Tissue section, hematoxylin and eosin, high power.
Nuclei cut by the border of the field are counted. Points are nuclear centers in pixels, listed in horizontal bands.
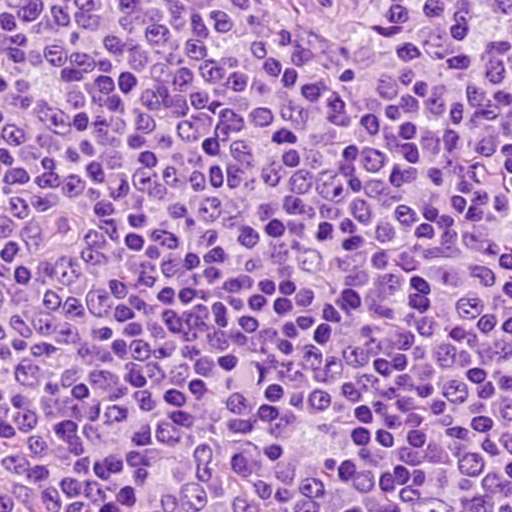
The field holds 378 nuclei.
Nuclei:
(6, 20) (12, 2) (14, 54) (17, 38) (30, 9) (34, 57) (54, 54) (59, 14) (74, 37) (81, 60)
(85, 4) (86, 20) (113, 44) (126, 22) (127, 4) (137, 57) (148, 15) (156, 33) (174, 57) (175, 13)
(194, 49) (197, 25) (220, 20) (230, 61) (240, 2) (254, 23) (257, 48) (283, 37) (300, 55) (325, 2)
(387, 30) (396, 13) (407, 50) (432, 7) (436, 42) (458, 31) (458, 61) (462, 15) (497, 46) (504, 5)
(1, 84) (17, 100) (22, 84) (53, 118) (70, 73) (75, 98) (79, 120) (98, 99) (99, 127) (103, 64)
(104, 84) (113, 101) (117, 125) (125, 81) (144, 123) (149, 99) (159, 71) (163, 93) (179, 105) (181, 78)
(198, 99) (201, 118) (210, 70) (212, 105) (230, 119) (236, 80) (261, 117) (271, 66) (288, 76) (294, 112)
(310, 90) (336, 109) (346, 75) (369, 122) (386, 86) (391, 111) (405, 76) (408, 103) (419, 88) (435, 99)
(455, 112) (474, 95) (486, 110) (494, 70) (502, 97) (4, 157) (6, 189) (12, 134) (15, 175) (29, 152)
(43, 139) (47, 179) (48, 163) (72, 153) (72, 185) (86, 147) (94, 171) (112, 160) (119, 189) (135, 140)
(147, 158) (147, 181) (164, 140) (169, 174) (187, 131) (196, 180) (210, 145) (215, 176) (221, 133) (233, 174)
(241, 153) (271, 172) (283, 136) (290, 158) (300, 180) (311, 157) (330, 185) (346, 167) (349, 152) (355, 183)
(371, 158) (374, 187) (390, 140) (395, 177) (406, 130) (409, 151) (409, 174) (429, 142) (434, 175) (449, 139)
(463, 185) (475, 172) (486, 145) (506, 148) (508, 164) (4, 225) (8, 251) (18, 207) (30, 233) (42, 201)
(61, 223) (92, 193) (94, 239) (103, 207) (107, 226) (133, 241) (135, 218) (151, 251) (163, 237) (176, 210)
(189, 223) (207, 237) (209, 208) (214, 254) (232, 220) (247, 236) (264, 210) (274, 227) (277, 252) (292, 204)
(296, 227) (307, 211) (323, 230) (328, 211) (346, 225) (352, 242) (360, 209) (383, 231) (404, 215) (424, 230)
(429, 212) (440, 251) (444, 220) (448, 236) (457, 202) (474, 213) (479, 197) (479, 243) (500, 202) (4, 272)
(19, 296) (21, 274) (45, 268) (50, 299) (66, 269) (72, 307) (92, 256) (97, 302) (118, 289) (122, 313)
(136, 302) (146, 273) (165, 295) (170, 264) (186, 277) (186, 294) (190, 260) (201, 309) (203, 294) (211, 273)
(219, 313) (231, 285) (235, 302) (245, 280) (250, 264) (256, 301) (266, 285) (281, 305) (286, 286) (303, 296)
(310, 260) (330, 313) (350, 297) (353, 261) (356, 278) (379, 259) (381, 289) (384, 311) (406, 262) (410, 317)
(418, 301) (419, 284) (449, 277) (468, 307) (481, 273) (505, 260) (507, 288) (2, 332) (4, 351) (18, 343)
(19, 325) (27, 373) (42, 348) (43, 322) (65, 333) (69, 376) (83, 349) (101, 332) (101, 379) (102, 355)
(118, 347) (132, 328) (134, 376) (139, 349) (154, 328) (154, 372) (164, 349) (171, 321) (179, 373) (189, 335)
(189, 351) (195, 322) (203, 366) (218, 339) (226, 361) (237, 337) (247, 323) (256, 345) (269, 334) (270, 362)
(284, 346) (289, 329) (290, 370) (304, 321) (309, 357) (321, 333) (329, 370) (354, 356) (365, 330) (368, 382)
(373, 345) (381, 366) (398, 361) (404, 339) (404, 381) (417, 351) (424, 325) (427, 369) (444, 354) (456, 332)
(463, 358) (472, 337) (476, 374) (484, 353) (486, 322) (501, 350) (505, 382) (507, 324) (5, 429) (20, 401)
(25, 420) (36, 445) (50, 387) (69, 435) (80, 391) (90, 431) (94, 412) (115, 413) (118, 392) (141, 435)
(144, 399) (167, 433) (174, 396) (180, 417) (196, 386) (236, 403) (239, 425) (266, 412) (272, 391) (279, 425)
(296, 399) (318, 399) (350, 391) (360, 436) (362, 413) (380, 407) (384, 438) (390, 392) (393, 420) (404, 404)
(413, 419) (416, 437) (423, 389) (437, 406) (446, 419) (454, 391) (456, 431) (475, 407) (482, 423) (486, 390)
(488, 446) (505, 407) (506, 441) (5, 503) (15, 463) (19, 490) (36, 473) (51, 499) (69, 486) (74, 507)
(81, 465) (93, 491) (100, 471) (109, 507) (112, 463) (125, 496) (136, 460) (140, 475) (168, 503) (192, 495)
(202, 460) (241, 465) (242, 505) (262, 489) (273, 451) (281, 494) (285, 472) (307, 505) (311, 487) (329, 463)
(346, 470) (353, 509) (364, 480) (366, 456) (386, 482) (389, 508) (401, 474) (408, 455) (418, 477) (423, 501)
(435, 453) (456, 448) (464, 483) (470, 464) (476, 504) (496, 484) (504, 508) (509, 469)